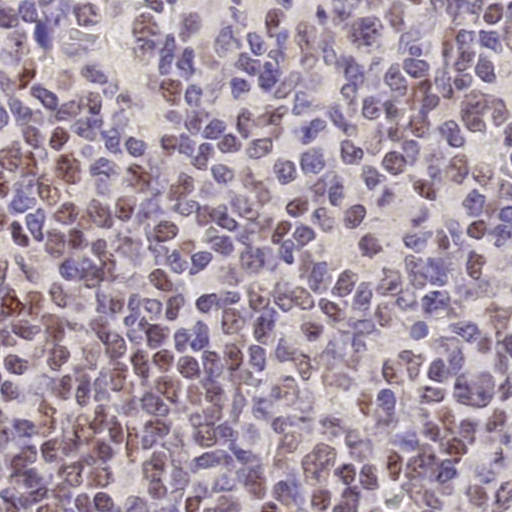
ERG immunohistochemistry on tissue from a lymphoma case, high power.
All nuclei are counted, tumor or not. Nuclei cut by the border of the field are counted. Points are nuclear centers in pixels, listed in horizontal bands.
Positive:
(8, 17); (16, 44); (44, 1); (86, 13); (143, 25); (144, 47); (155, 4); (171, 1); (189, 24); (226, 40)
(239, 15); (248, 63); (273, 20); (277, 55); (304, 34); (309, 58); (328, 54); (342, 9); (365, 33); (396, 16)
(407, 39); (464, 59); (492, 12); (6, 84); (25, 77); (44, 95); (68, 110); (93, 74); (93, 101); (110, 90)
(120, 120); (171, 89); (173, 115); (194, 118); (214, 88); (245, 123); (278, 114); (287, 84); (304, 103); (340, 119)
(347, 92); (371, 106); (390, 109); (394, 77); (415, 67); (419, 125); (429, 103); (443, 82); (462, 80); (474, 108)
(485, 68); (498, 110); (2, 185); (9, 155); (29, 163); (32, 135); (47, 190); (58, 137); (68, 167); (83, 130)
(138, 177); (169, 144); (181, 186); (202, 156); (221, 172); (229, 142); (249, 179); (259, 146); (284, 169); (319, 187)
(349, 152); (370, 175); (375, 142); (393, 161); (395, 131); (424, 188); (434, 172); (451, 132); (457, 167); (482, 176)
(505, 188); (508, 133); (3, 218); (18, 234); (54, 242); (67, 213); (76, 238); (84, 222); (97, 246); (99, 212)
(124, 207); (155, 247); (165, 230); (185, 206); (187, 245); (205, 214); (221, 243); (224, 217); (248, 213); (263, 196)
(265, 227); (280, 231); (297, 206); (304, 234); (322, 218); (353, 216); (368, 244); (441, 239); (476, 228); (492, 206)
(2, 270); (11, 303); (26, 269); (34, 303); (57, 294); (90, 272); (106, 258); (116, 303); (153, 306); (160, 279)
(173, 305); (205, 301); (252, 260); (257, 295); (282, 294); (301, 297); (305, 263); (328, 306); (344, 282); (384, 314)
(389, 281); (406, 299); (415, 270); (474, 264); (497, 316); (7, 338); (15, 363); (25, 329); (53, 325); (57, 357)
(78, 372); (91, 353); (100, 327); (115, 346); (117, 374); (133, 335); (140, 362); (156, 334); (162, 359); (187, 367)
(211, 362); (231, 321); (232, 355); (243, 376); (257, 356); (264, 324); (285, 350); (303, 366); (311, 329); (391, 371)
(410, 361); (436, 369); (448, 341); (465, 329); (484, 344); (501, 363); (507, 343); (5, 437); (9, 390); (39, 384)
(46, 417); (63, 385); (70, 446); (82, 428); (83, 391); (98, 418); (101, 387); (115, 430); (129, 407); (131, 443)
(147, 441); (153, 404); (156, 427); (167, 386); (193, 394); (205, 434); (211, 389); (212, 412); (225, 432); (237, 403)
(278, 424); (288, 389); (289, 442); (332, 425); (358, 445); (364, 402); (430, 429); (432, 394); (445, 417); (467, 429)
(474, 389); (496, 418); (505, 389); (11, 495); (23, 457); (27, 477); (33, 496); (49, 450); (62, 491); (72, 472)
(82, 502); (99, 474); (101, 450); (102, 501); (135, 504); (154, 466); (157, 489); (175, 449); (178, 478); (193, 503)
(211, 459); (255, 484); (268, 506); (281, 493); (318, 463); (320, 498); (345, 471); (348, 500); (368, 477); (394, 465)
(413, 468); (422, 494); (425, 453); (455, 448); (475, 494); (502, 497)
ERG-positive nuclei: 236 (78% of all counted)